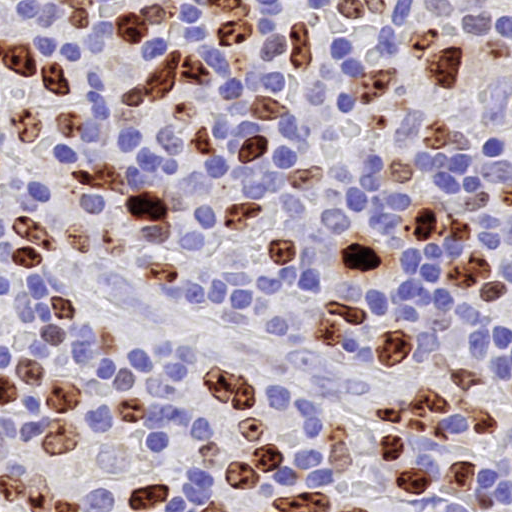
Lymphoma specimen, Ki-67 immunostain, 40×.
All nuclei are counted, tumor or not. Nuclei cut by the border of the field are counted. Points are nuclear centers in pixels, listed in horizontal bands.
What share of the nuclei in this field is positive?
40% (91 positive).
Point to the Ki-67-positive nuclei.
(21, 59) (78, 2) (79, 19) (131, 26) (153, 13) (169, 7) (231, 6) (233, 31) (237, 62) (273, 45)
(300, 44) (350, 8) (375, 5) (421, 40) (438, 6) (476, 23) (496, 48) (26, 123) (54, 78) (68, 124)
(134, 96) (163, 76) (184, 110) (192, 71) (266, 107) (372, 84) (377, 122) (445, 66) (80, 175) (105, 177)
(203, 141) (252, 149) (304, 177) (398, 171) (436, 133) (458, 139) (32, 232) (77, 236) (92, 202) (146, 206)
(156, 232) (239, 214) (281, 251) (425, 223) (459, 230) (474, 201) (506, 195) (26, 256) (62, 307) (159, 271)
(344, 311) (360, 257) (460, 278) (478, 266) (492, 290) (29, 370) (52, 334) (105, 339) (123, 380) (219, 382)
(328, 331) (392, 346) (440, 361) (465, 378) (6, 390) (60, 437) (63, 396) (130, 409) (242, 395) (251, 428)
(335, 433) (388, 414) (390, 447) (415, 424) (426, 402) (436, 429) (478, 417) (11, 487) (39, 494) (65, 505)
(147, 496) (208, 452) (213, 506) (241, 475) (266, 457) (303, 502) (340, 457) (354, 509) (411, 479) (460, 475)
(483, 499)